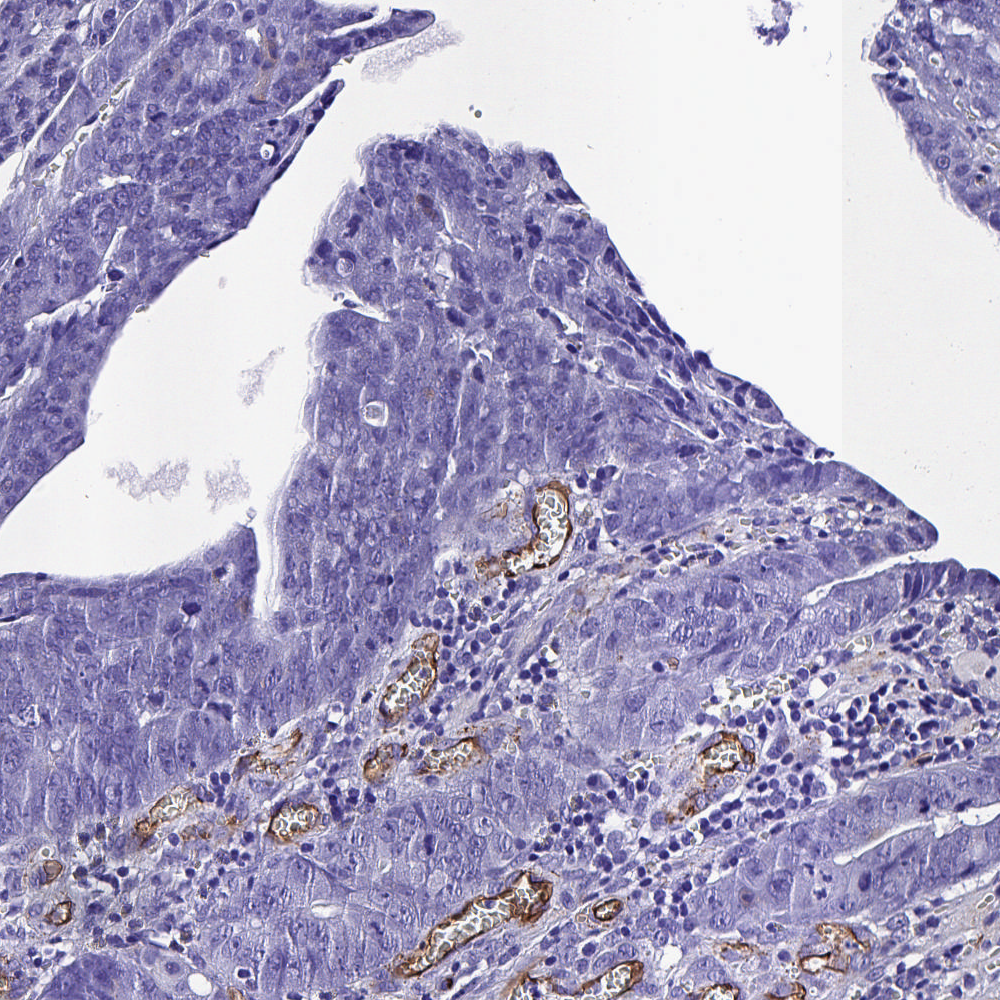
Colorectal carcinoma, CD34 immunostain, 20×.
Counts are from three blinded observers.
The field holds about 18 CD34-positive vessels, or roughly 70 per mm². The observers' counts ran from 17 to 19.